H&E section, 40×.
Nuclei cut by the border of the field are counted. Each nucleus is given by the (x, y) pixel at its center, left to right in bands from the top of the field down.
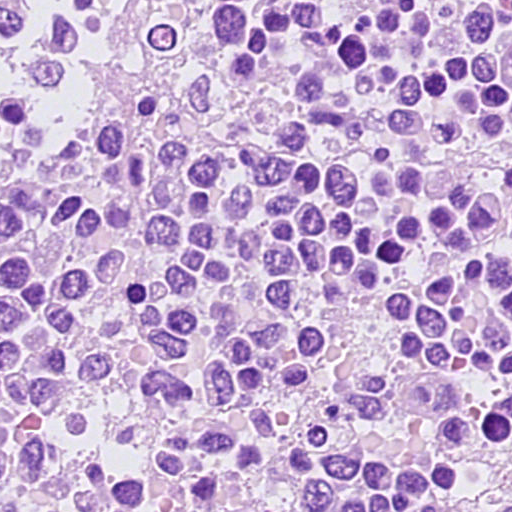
The field holds 151 nuclei.
Nuclei:
(9, 22) (63, 36) (82, 2) (92, 23) (161, 36) (228, 22) (256, 42) (275, 21) (302, 13) (314, 37)
(333, 34) (352, 52) (364, 20) (379, 50) (387, 20) (406, 4) (420, 23) (444, 10) (479, 26) (12, 113)
(48, 73) (146, 105) (199, 93) (244, 64) (308, 87) (324, 117) (363, 84) (388, 73) (399, 120) (409, 90)
(434, 84) (456, 67) (465, 99) (482, 69) (491, 123) (495, 94) (68, 150) (110, 140) (135, 171) (171, 153)
(203, 170) (244, 156) (272, 169) (293, 135) (307, 176) (340, 184) (353, 130) (379, 183) (380, 153) (410, 181)
(447, 131) (508, 177) (8, 222) (25, 202) (68, 207) (86, 222) (117, 217) (160, 193) (162, 231) (197, 200)
(201, 235) (241, 195) (248, 244) (282, 204) (282, 231) (308, 253) (312, 221) (341, 222) (363, 240) (389, 251)
(407, 227) (440, 218) (455, 237) (458, 196) (479, 217) (9, 316) (14, 272) (33, 294) (58, 317) (74, 284)
(109, 266) (135, 292) (150, 315) (156, 290) (178, 278) (192, 258) (216, 269) (222, 316) (277, 260) (278, 293)
(331, 290) (342, 256) (366, 278) (398, 306) (440, 290) (456, 313) (472, 268) (496, 272) (506, 301) (8, 354)
(57, 360) (93, 367) (112, 327) (168, 342) (181, 321) (240, 353) (248, 378) (266, 335) (266, 361) (294, 373)
(309, 340) (411, 344) (429, 321) (436, 354) (465, 345) (481, 360) (492, 338) (506, 364) (17, 387) (30, 421)
(37, 390) (75, 422) (125, 434) (166, 385) (176, 442) (217, 441) (222, 384) (262, 422) (316, 435) (331, 409)
(365, 405) (375, 384) (454, 429) (495, 427) (507, 405) (31, 454) (95, 473) (127, 491) (168, 462) (204, 487)
(247, 455) (300, 460) (316, 495) (340, 466) (353, 506) (373, 473) (378, 503) (400, 502) (411, 482) (427, 509)
(443, 476)